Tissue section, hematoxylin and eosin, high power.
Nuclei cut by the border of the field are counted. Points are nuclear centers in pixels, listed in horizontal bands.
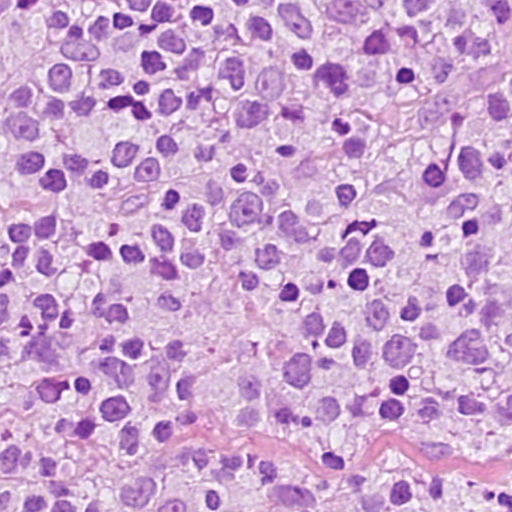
Nuclei:
(26, 3) (58, 20) (75, 30) (78, 50) (99, 28) (121, 20) (139, 3) (146, 27) (151, 61) (162, 10)
(171, 41) (195, 58) (201, 14) (240, 2) (259, 28) (294, 19) (301, 59) (346, 11) (374, 3) (375, 42)
(408, 33) (416, 6) (460, 43) (480, 47) (501, 10) (22, 95) (22, 125) (53, 107) (59, 76) (82, 105)
(111, 76) (119, 101) (140, 110) (141, 87) (168, 101) (181, 72) (192, 100) (206, 93) (232, 71) (250, 113)
(270, 83) (291, 113) (331, 76) (340, 125) (404, 75) (436, 109) (441, 68) (497, 106) (29, 162) (53, 180)
(74, 162) (99, 178) (123, 153) (147, 170) (166, 145) (204, 152) (239, 172) (270, 187) (286, 149) (305, 167)
(354, 147) (433, 175) (469, 161) (497, 160) (3, 253) (19, 231) (19, 255) (44, 226) (98, 249) (113, 229)
(131, 253) (133, 202) (161, 236) (170, 198) (193, 217) (213, 192) (227, 237) (245, 208) (292, 226) (313, 207)
(326, 253) (345, 193) (351, 250) (359, 226) (379, 253) (426, 238) (454, 210) (467, 200) (470, 226) (3, 307)
(5, 276) (45, 262) (46, 306) (66, 319) (98, 304) (116, 312) (163, 268) (168, 301) (193, 258) (248, 279)
(267, 256) (288, 292) (314, 286) (330, 284) (358, 278) (376, 315) (410, 309) (454, 293) (469, 305) (476, 262)
(489, 311) (3, 348) (25, 322) (40, 349) (107, 343) (117, 370) (131, 346) (158, 377) (175, 349) (297, 369)
(313, 324) (325, 362) (335, 334) (362, 352) (397, 350) (429, 331) (468, 347) (508, 339) (51, 388) (60, 425)
(82, 384) (85, 426) (115, 407) (129, 439) (162, 430) (185, 386) (187, 417) (249, 385) (249, 416) (286, 415)
(306, 420) (329, 407) (391, 408) (398, 384) (429, 407) (470, 405) (3, 498) (9, 458) (35, 503) (47, 465)
(58, 488) (62, 506) (91, 506) (139, 491) (172, 506) (200, 458) (212, 499) (221, 474) (232, 461) (251, 459)
(267, 470) (294, 495) (333, 460) (355, 479) (373, 502) (400, 492) (435, 450) (435, 487) (504, 498)
The field holds 169 nuclei.